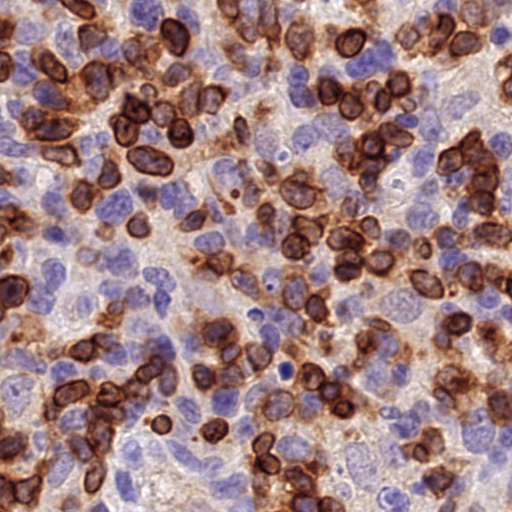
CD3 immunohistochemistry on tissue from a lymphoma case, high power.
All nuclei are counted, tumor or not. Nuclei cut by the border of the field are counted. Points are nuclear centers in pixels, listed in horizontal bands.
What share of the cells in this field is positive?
53%: 104 of 198.
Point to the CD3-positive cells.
(5, 32); (79, 7); (90, 37); (137, 56); (174, 35); (228, 7); (238, 51); (248, 33); (268, 20); (299, 39)
(350, 42); (407, 36); (441, 30); (464, 43); (472, 12); (4, 65); (32, 118); (49, 95); (53, 67); (96, 79)
(136, 109); (147, 90); (162, 113); (175, 74); (190, 98); (211, 98); (252, 71); (328, 90); (350, 107); (382, 100)
(399, 83); (507, 87); (54, 129); (61, 153); (108, 174); (125, 130); (149, 160); (180, 133); (241, 129); (368, 178)
(372, 145); (395, 134); (449, 161); (469, 139); (486, 180); (82, 195); (104, 231); (138, 227); (193, 221); (250, 195)
(266, 213); (294, 247); (298, 193); (307, 228); (343, 238); (353, 205); (370, 227); (424, 249); (446, 236); (482, 202)
(493, 233); (12, 291); (114, 306); (220, 262); (244, 282); (294, 292); (316, 307); (346, 270); (380, 261); (425, 283)
(470, 275); (82, 350); (150, 369); (168, 381); (202, 374); (216, 331); (229, 352); (232, 376); (257, 356); (311, 376)
(441, 341); (449, 376); (458, 324); (12, 444); (69, 392); (102, 433); (110, 394); (160, 423); (214, 430); (331, 390)
(343, 409); (434, 439); (445, 398); (499, 403); (5, 492); (26, 488); (81, 448); (94, 477); (265, 453); (299, 479)
(304, 503); (331, 505); (420, 453); (437, 480)
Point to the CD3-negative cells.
(29, 31); (67, 44); (110, 48); (145, 14); (188, 18); (382, 54); (446, 5); (499, 35); (15, 107); (22, 68)
(222, 71); (298, 74); (301, 95); (331, 126); (360, 66); (406, 119); (432, 125); (462, 103); (12, 147); (20, 174)
(85, 144); (102, 139); (224, 173); (265, 142); (304, 135); (335, 182); (422, 162); (457, 177); (501, 144); (6, 196)
(52, 204); (53, 234); (88, 255); (115, 206); (177, 198); (210, 241); (401, 239); (421, 217); (460, 212); (40, 299)
(53, 271); (111, 288); (123, 263); (135, 297); (159, 278); (160, 302); (254, 315); (272, 278); (319, 275); (349, 308)
(400, 305); (448, 308); (451, 258); (489, 299); (506, 312); (22, 360); (62, 369); (96, 373); (114, 353); (160, 345)
(270, 336); (285, 370); (288, 321); (341, 371); (376, 370); (385, 344); (400, 373); (15, 393); (40, 439); (75, 418)
(132, 412); (188, 408); (225, 400); (243, 429); (255, 396); (278, 406); (293, 447); (308, 406); (388, 412); (405, 424)
(478, 430); (505, 435); (59, 469); (99, 507); (125, 485); (132, 450); (183, 455); (211, 465); (229, 485); (243, 505)
(342, 490); (363, 467); (392, 453); (393, 499)